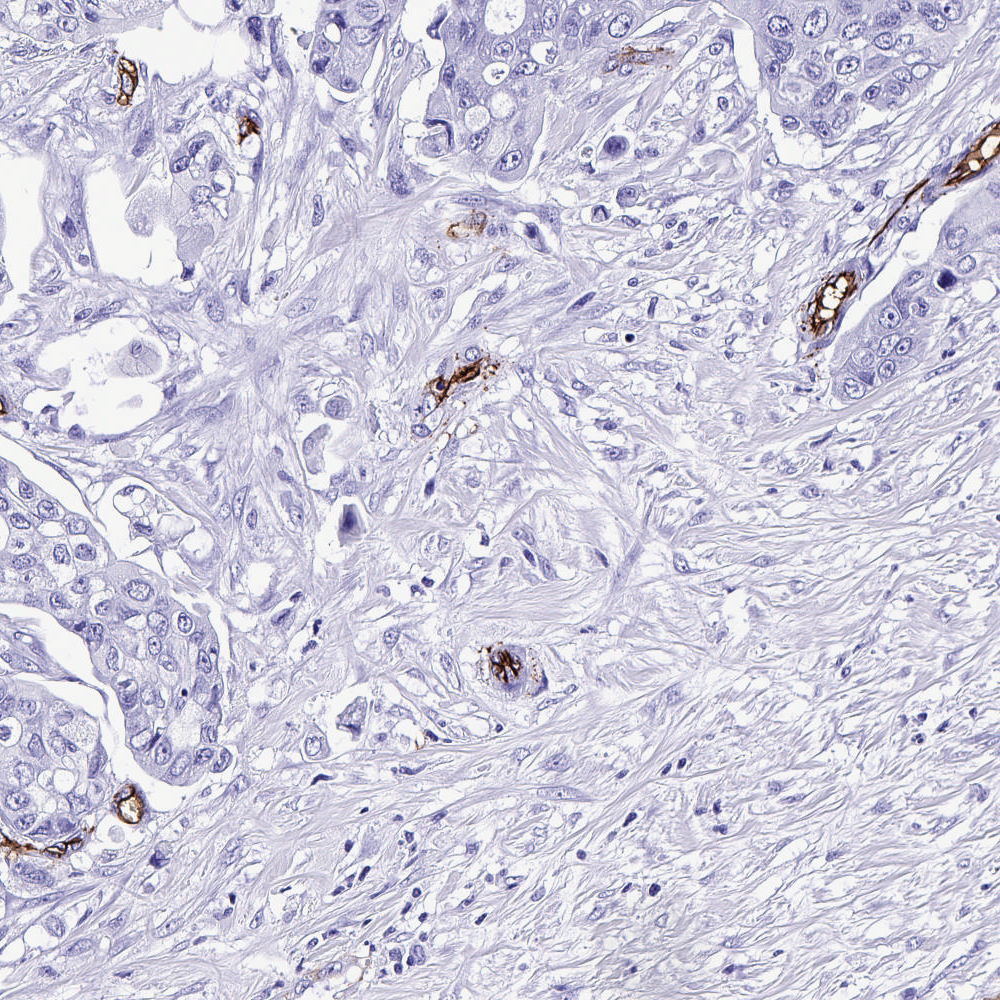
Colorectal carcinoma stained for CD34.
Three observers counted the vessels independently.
Vessel count, median: 12
Range across observers: 11 to 12
Microvessel density: about 50 per mm²